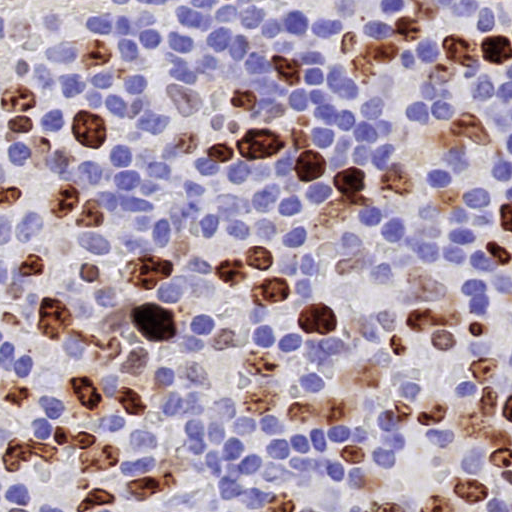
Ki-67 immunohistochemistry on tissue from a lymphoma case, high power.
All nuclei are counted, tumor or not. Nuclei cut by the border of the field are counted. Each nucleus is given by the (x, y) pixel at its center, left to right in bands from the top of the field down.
Positive:
(95, 53); (348, 41); (380, 50); (407, 27); (425, 9); (459, 49); (496, 48); (17, 98); (20, 123); (22, 66)
(183, 98); (216, 121); (233, 126); (287, 68); (361, 68); (443, 72); (469, 127); (10, 136); (38, 150); (61, 159)
(88, 128); (185, 141); (213, 158); (258, 142); (299, 138); (309, 164); (349, 179); (396, 178); (9, 195); (63, 200)
(90, 214); (339, 208); (497, 251); (505, 216); (9, 318); (14, 291); (31, 265); (52, 317); (89, 271); (148, 270)
(231, 271); (258, 257); (269, 290); (317, 317); (418, 319); (428, 288); (447, 317); (107, 351); (135, 361); (153, 321)
(197, 373); (223, 337); (260, 363); (367, 376); (397, 343); (441, 338); (477, 328); (483, 368); (16, 395); (73, 437)
(86, 391); (130, 400); (259, 399); (300, 411); (334, 410); (386, 419); (402, 409); (432, 413); (470, 423); (487, 401)
(497, 438); (507, 409); (16, 453); (42, 449); (82, 483); (95, 498); (99, 456); (150, 485); (281, 503); (352, 453)
(389, 507); (437, 503); (469, 490); (500, 458); (506, 476)
Negative:
(1, 28); (51, 21); (60, 53); (99, 23); (120, 1); (122, 24); (127, 49); (145, 19); (148, 38); (151, 1)
(174, 60); (180, 42); (188, 16); (202, 3); (218, 37); (225, 12); (238, 48); (251, 15); (257, 63); (269, 27)
(282, 45); (295, 23); (312, 57); (325, 27); (344, 7); (376, 28); (391, 4); (407, 58); (427, 49); (443, 1)
(464, 7); (485, 19); (40, 70); (51, 120); (71, 84); (93, 97); (103, 79); (115, 105); (135, 83); (135, 105)
(152, 121); (182, 75); (205, 64); (268, 85); (268, 110); (298, 98); (313, 76); (316, 95); (326, 114); (341, 83)
(344, 120); (372, 108); (383, 127); (417, 112); (426, 90); (441, 109); (472, 69); (482, 87); (504, 90); (508, 72)
(18, 154); (90, 170); (120, 155); (127, 178); (148, 187); (158, 170); (168, 149); (193, 188); (237, 172); (260, 171)
(285, 161); (318, 191); (321, 136); (343, 142); (359, 154); (364, 132); (382, 155); (437, 178); (455, 160); (502, 170)
(509, 143); (4, 228); (29, 227); (93, 242); (107, 199); (134, 203); (135, 244); (140, 223); (161, 232); (188, 210)
(209, 224); (232, 204); (237, 230); (263, 228); (265, 197); (289, 205); (294, 236); (350, 240); (370, 216); (392, 228)
(427, 211); (428, 251); (453, 254); (456, 215); (461, 235); (475, 197); (482, 218); (508, 192); (2, 273); (28, 307)
(105, 297); (169, 293); (198, 265); (258, 315); (302, 287); (307, 264); (380, 272); (386, 318); (474, 286); (479, 303)
(482, 260); (503, 282); (6, 355); (23, 365); (72, 348); (163, 374); (194, 343); (203, 324); (263, 335); (289, 341)
(311, 382); (313, 351); (332, 345); (370, 331); (380, 357); (40, 428); (51, 406); (105, 424); (109, 384); (143, 439)
(171, 403); (193, 428); (196, 446); (215, 432); (221, 409); (241, 425); (270, 424); (300, 442); (317, 438); (337, 432)
(358, 434); (394, 438); (410, 389); (439, 436); (465, 388); (16, 509); (17, 493); (47, 508); (137, 466); (212, 462)
(228, 488); (231, 449); (232, 470); (249, 463); (254, 497); (277, 448); (301, 463); (334, 470); (356, 476); (383, 456)
(473, 460); (496, 505)
33% of the counted nuclei are positive (85 of 257).